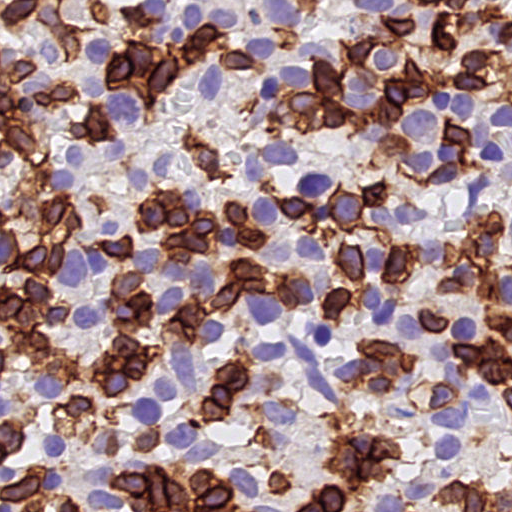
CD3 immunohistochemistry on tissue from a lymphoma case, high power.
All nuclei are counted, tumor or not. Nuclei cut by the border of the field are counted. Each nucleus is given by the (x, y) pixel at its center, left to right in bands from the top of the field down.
52% of the counted nuclei are positive (99 positive).
Positive:
(18, 9); (48, 16); (99, 12); (138, 58); (202, 36); (237, 60); (359, 50); (399, 26); (441, 38); (456, 3)
(468, 17); (474, 60); (3, 104); (21, 69); (25, 103); (42, 98); (61, 92); (96, 123); (118, 69); (164, 72)
(302, 101); (325, 79); (332, 112); (394, 93); (412, 71); (416, 91); (469, 81); (5, 157); (21, 139); (78, 130)
(205, 157); (455, 133); (3, 248); (55, 211); (119, 247); (151, 214); (176, 218); (187, 241); (201, 225); (226, 237)
(234, 213); (250, 237); (292, 208); (346, 209); (374, 194); (484, 244); (492, 222); (10, 305); (33, 257); (35, 291)
(54, 258); (55, 315); (123, 312); (125, 283); (140, 303); (226, 294); (246, 270); (285, 296); (302, 290); (335, 302)
(350, 261); (395, 261); (448, 286); (452, 256); (463, 274); (1, 359); (123, 344); (134, 367); (231, 375); (377, 347)
(379, 383); (407, 362); (432, 321); (466, 351); (489, 368); (9, 438); (76, 406); (114, 384); (148, 440); (212, 410)
(221, 395); (361, 442); (440, 396); (508, 397); (20, 489); (69, 506); (130, 482); (157, 487); (175, 491); (199, 481)
(216, 496); (278, 482); (312, 506); (332, 499); (349, 459); (363, 471); (383, 449); (452, 491); (473, 501)